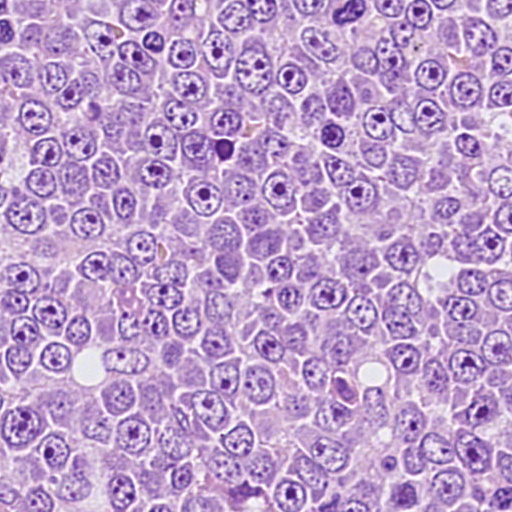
Tissue section, hematoxylin and eosin, high power.
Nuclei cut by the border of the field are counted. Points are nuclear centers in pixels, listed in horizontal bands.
Nuclei:
(2, 5) (4, 30) (31, 34) (58, 38) (100, 38) (135, 56) (138, 14) (152, 41) (181, 53) (182, 7)
(218, 50) (234, 16) (262, 9) (309, 5) (318, 43) (349, 11) (378, 57) (389, 7) (401, 32) (418, 13)
(442, 2) (449, 33) (479, 36) (498, 7) (502, 60) (17, 70) (34, 116) (52, 76) (70, 94) (91, 83)
(92, 110) (124, 78) (179, 114) (190, 85) (225, 122) (253, 70) (291, 78) (312, 108) (341, 101) (389, 120)
(428, 116) (429, 74) (466, 89) (501, 93) (41, 181) (47, 151) (70, 176) (80, 143) (105, 172) (155, 173)
(161, 141) (195, 145) (224, 148) (240, 188) (278, 189) (332, 135) (339, 170) (373, 153) (403, 170) (468, 145)
(500, 181) (26, 214) (86, 222) (123, 203) (141, 247) (204, 197) (224, 237) (254, 217) (325, 224) (360, 194)
(431, 243) (446, 206) (480, 245) (504, 217) (15, 301) (22, 277) (48, 311) (94, 265) (121, 269) (164, 295)
(171, 272) (215, 299) (279, 268) (288, 296) (327, 294) (360, 311) (401, 256) (405, 297) (459, 307) (471, 282)
(501, 294) (18, 357) (24, 329) (54, 356) (78, 330) (124, 360) (128, 326) (156, 323) (186, 321) (214, 344)
(224, 377) (268, 346) (315, 371) (398, 322) (405, 357) (435, 375) (464, 332) (466, 365) (495, 346) (0, 400)
(21, 425) (59, 406) (97, 431) (121, 395) (132, 434) (174, 443) (181, 419) (208, 407) (238, 440) (258, 384)
(333, 415) (342, 389) (373, 406) (409, 423) (481, 410) (6, 492) (39, 500) (53, 449) (73, 486) (121, 491)
(160, 508) (181, 477) (224, 467) (261, 469) (290, 496) (310, 472) (328, 453) (354, 507) (389, 462) (403, 495)
(413, 459) (436, 448) (447, 485) (472, 452) (499, 499) (506, 466)
The field holds 146 nuclei.